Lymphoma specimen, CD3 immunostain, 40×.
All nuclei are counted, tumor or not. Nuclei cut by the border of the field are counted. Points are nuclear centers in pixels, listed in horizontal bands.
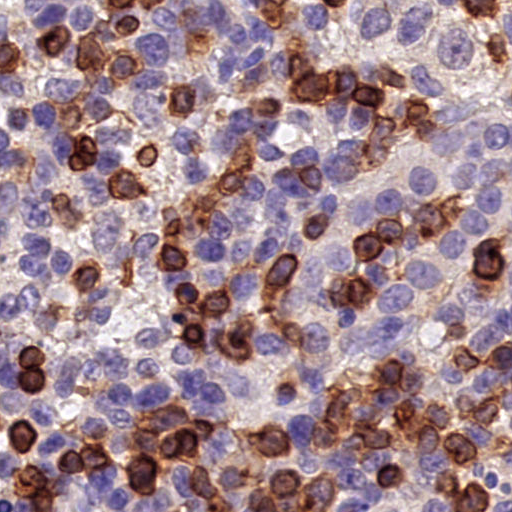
Positive:
(4, 54) (56, 39) (88, 52) (104, 31) (120, 3) (127, 24) (187, 17) (272, 13) (335, 2) (481, 7)
(496, 47) (122, 67) (181, 99) (269, 107) (294, 66) (312, 87) (344, 85) (367, 95) (390, 77) (415, 112)
(76, 163) (87, 148) (127, 184) (147, 155) (231, 182) (310, 176) (380, 130) (60, 201) (169, 213) (314, 229)
(367, 247) (388, 228) (409, 240) (424, 215) (86, 277) (127, 274) (172, 256) (186, 293) (217, 302) (281, 269)
(351, 292) (487, 260) (31, 357) (31, 380) (192, 333) (232, 347) (391, 372) (412, 381) (464, 359) (501, 357)
(21, 435) (147, 438) (169, 419) (169, 447) (186, 441) (203, 429) (270, 443) (322, 437) (341, 405) (372, 435)
(403, 412) (428, 438) (438, 415) (459, 446) (464, 403) (486, 413) (28, 480) (43, 501) (70, 461) (93, 457)
(141, 474) (202, 483) (218, 505) (229, 477) (265, 505) (283, 482) (321, 492) (388, 476) (447, 483) (472, 499)
Negative:
(3, 27) (33, 5) (49, 15) (68, 53) (80, 18) (152, 48) (164, 18) (210, 16) (237, 34) (252, 58)
(258, 29) (314, 16) (375, 22) (408, 32) (419, 13) (446, 2) (455, 49) (507, 25) (10, 86) (18, 118)
(44, 115) (60, 88) (95, 107) (105, 84) (147, 107) (148, 79) (200, 89) (226, 68) (240, 120) (277, 65)
(298, 118) (334, 111) (357, 119) (366, 71) (425, 82) (3, 139) (11, 158) (61, 147) (95, 188) (107, 161)
(112, 135) (183, 139) (194, 169) (224, 140) (253, 188) (263, 129) (269, 152) (289, 183) (303, 155) (339, 169)
(350, 148) (422, 180) (464, 175) (492, 171) (496, 135) (7, 192) (34, 212) (35, 244) (105, 239) (145, 243)
(210, 249) (218, 225) (240, 250) (265, 249) (275, 199) (294, 242) (329, 203) (388, 201) (452, 244) (472, 223)
(488, 199) (8, 304) (29, 297) (31, 265) (60, 262) (97, 295) (101, 314) (174, 279) (243, 284) (294, 302)
(311, 273) (337, 256) (347, 317) (376, 274) (395, 297) (422, 273) (449, 315) (472, 300) (8, 376) (66, 378)
(90, 368) (116, 367) (147, 338) (147, 367) (181, 354) (191, 382) (210, 340) (229, 377) (268, 344) (310, 377)
(314, 337) (388, 326) (405, 356) (450, 373) (485, 337) (485, 381) (503, 320) (11, 402) (41, 412) (51, 443)
(95, 426) (119, 393) (120, 418) (152, 396) (212, 392) (285, 394) (301, 429) (386, 397) (478, 433) (4, 505)
(6, 463) (22, 506) (98, 483) (109, 472) (117, 499) (161, 500) (180, 480) (307, 461) (341, 458) (350, 479)
(352, 505) (370, 493) (374, 458) (432, 465) (434, 505) (477, 469) (491, 479) (503, 506)
CD3-positive cells: 80 of 218 (37%)